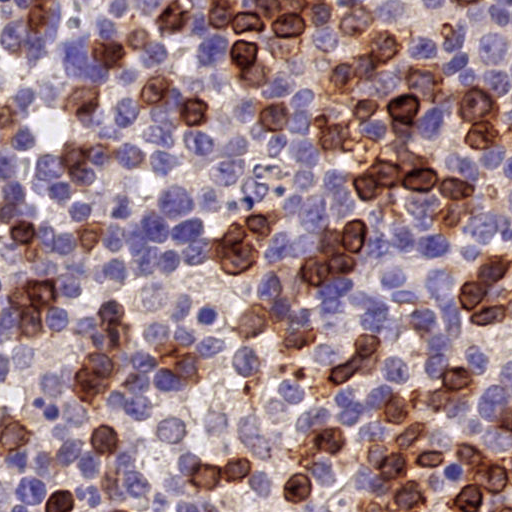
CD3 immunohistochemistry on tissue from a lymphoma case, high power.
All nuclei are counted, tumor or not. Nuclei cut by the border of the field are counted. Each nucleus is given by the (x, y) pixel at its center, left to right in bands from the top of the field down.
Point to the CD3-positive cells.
(36, 18); (112, 55); (174, 15); (218, 17); (243, 53); (246, 21); (267, 7); (284, 46); (288, 24); (293, 4)
(319, 14); (356, 21); (385, 46); (446, 29); (467, 2); (5, 114); (81, 99); (155, 89); (194, 110); (274, 116)
(341, 74); (364, 66); (365, 108); (404, 107); (421, 83); (475, 104); (72, 155); (331, 136); (364, 187); (385, 173)
(402, 152); (421, 179); (455, 188); (480, 135); (22, 231); (88, 235); (257, 224); (353, 235); (455, 212); (18, 296)
(41, 292); (110, 314); (240, 259); (314, 270); (341, 264); (471, 294); (488, 314); (492, 271); (30, 320); (90, 380)
(98, 364); (186, 365); (250, 324); (301, 338); (344, 370); (365, 344); (456, 378); (14, 435); (104, 439); (329, 439)
(395, 409); (410, 434); (506, 420); (60, 501); (206, 476); (237, 468); (297, 487); (377, 454); (392, 466); (407, 496)
(430, 458); (467, 453); (468, 496); (491, 477); (505, 508)
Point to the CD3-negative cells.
(12, 33); (22, 3); (34, 47); (52, 22); (76, 56); (106, 29); (118, 8); (137, 38); (147, 5); (154, 55)
(199, 24); (211, 50); (325, 39); (346, 2); (389, 10); (422, 47); (433, 2); (454, 63); (456, 38); (491, 48)
(498, 15); (24, 97); (91, 118); (95, 73); (126, 112); (127, 75); (161, 115); (173, 100); (245, 111); (279, 86)
(295, 65); (299, 122); (302, 97); (385, 81); (430, 123); (466, 76); (496, 81); (506, 118); (8, 164); (13, 191)
(22, 139); (48, 166); (59, 191); (81, 174); (99, 154); (110, 133); (129, 155); (157, 136); (162, 161); (197, 142)
(228, 171); (235, 146); (253, 188); (257, 131); (276, 144); (303, 179); (304, 153); (334, 178); (374, 128); (462, 166)
(492, 157); (507, 168); (7, 212); (33, 253); (65, 243); (79, 211); (112, 240); (121, 207); (134, 241); (154, 226)
(175, 202); (188, 229); (196, 250); (276, 247); (292, 203); (302, 245); (313, 213); (342, 203); (376, 243); (402, 238)
(421, 203); (422, 223); (432, 245); (469, 251); (480, 227); (7, 318); (56, 318); (68, 284); (114, 268); (146, 262)
(168, 260); (181, 307); (206, 314); (268, 286); (280, 307); (331, 305); (334, 287); (357, 300); (375, 317); (392, 280)
(402, 296); (421, 317); (438, 283); (450, 315); (3, 367); (22, 355); (89, 330); (136, 382); (143, 361); (156, 332)
(168, 381); (183, 337); (210, 346); (245, 361); (323, 355); (395, 370); (435, 366); (439, 342); (475, 357); (506, 373)
(38, 402); (51, 412); (59, 431); (73, 413); (115, 399); (139, 406); (171, 430); (215, 422); (253, 438); (291, 391)
(304, 422); (321, 415); (343, 397); (351, 414); (374, 431); (378, 395); (491, 403); (17, 459); (19, 508); (30, 490)
(68, 451); (79, 493); (89, 465); (93, 496); (123, 460); (135, 483); (174, 484); (186, 506); (189, 462); (259, 482)
(323, 474); (369, 481); (435, 482); (453, 472)
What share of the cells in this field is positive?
33%: 75 of 229.